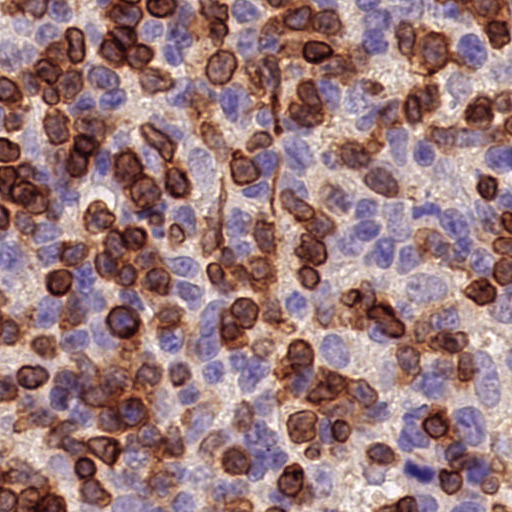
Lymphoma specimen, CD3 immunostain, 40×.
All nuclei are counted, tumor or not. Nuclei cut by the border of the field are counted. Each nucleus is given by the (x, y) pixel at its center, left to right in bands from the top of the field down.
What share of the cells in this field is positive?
54%: 129 of 241.
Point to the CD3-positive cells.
(33, 6); (75, 44); (111, 51); (123, 35); (126, 14); (130, 0); (137, 56); (160, 6); (213, 9); (217, 32)
(274, 2); (299, 18); (316, 50); (326, 22); (405, 37); (434, 49); (481, 4); (497, 33); (6, 88); (12, 121)
(29, 83); (47, 71); (49, 95); (55, 127); (70, 83); (91, 126); (154, 79); (220, 67); (263, 71); (304, 114)
(308, 93); (390, 111); (411, 109); (479, 112); (503, 101); (508, 124); (5, 178); (7, 151); (32, 171); (76, 164)
(84, 144); (127, 166); (158, 140); (176, 181); (214, 139); (244, 170); (259, 140); (353, 153); (381, 181); (442, 136)
(487, 187); (3, 217); (23, 221); (29, 196); (73, 254); (98, 217); (114, 244); (134, 236); (143, 192); (156, 218)
(176, 233); (264, 235); (296, 205); (310, 249); (320, 227); (503, 245); (507, 220); (58, 281); (105, 265); (126, 275)
(157, 280); (168, 316); (215, 272); (227, 256); (245, 311); (259, 267); (309, 276); (350, 297); (367, 293); (386, 319)
(480, 290); (503, 271); (10, 330); (32, 376); (43, 346); (114, 377); (122, 321); (149, 374); (179, 373); (231, 331)
(299, 352); (451, 340); (465, 366); (8, 388); (43, 417); (58, 433); (71, 445); (94, 396); (108, 419); (134, 411)
(149, 434); (174, 440); (211, 443); (242, 415); (302, 424); (321, 392); (341, 429); (362, 391); (435, 426); (6, 499)
(28, 499); (52, 503); (84, 467); (95, 492); (103, 448); (160, 483); (234, 461); (238, 505); (275, 509); (291, 479)
(312, 452); (381, 452); (385, 508); (405, 504); (448, 482); (460, 461); (490, 485); (497, 465); (500, 508)
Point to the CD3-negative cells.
(47, 30); (59, 9); (103, 2); (151, 29); (171, 53); (178, 34); (185, 13); (244, 10); (246, 43); (267, 42)
(327, 3); (367, 3); (374, 42); (377, 19); (450, 10); (471, 51); (85, 103); (103, 78); (112, 99); (181, 90)
(229, 103); (263, 118); (329, 95); (367, 119); (458, 86); (102, 162); (121, 138); (150, 159); (199, 164); (255, 190)
(265, 161); (292, 182); (296, 148); (329, 159); (396, 143); (422, 152); (468, 137); (499, 158); (45, 232); (47, 253)
(186, 216); (238, 223); (240, 247); (335, 200); (365, 207); (366, 229); (383, 251); (396, 220); (426, 209); (436, 243)
(452, 222); (461, 248); (487, 218); (505, 199); (11, 256); (48, 312); (76, 307); (84, 278); (130, 298); (145, 257)
(181, 265); (189, 293); (208, 317); (295, 304); (325, 315); (403, 310); (406, 259); (424, 287); (444, 318); (480, 260)
(501, 308); (65, 378); (73, 340); (84, 362); (102, 333); (171, 339); (207, 347); (213, 371); (237, 359); (252, 373)
(263, 346); (301, 380); (334, 351); (377, 332); (407, 358); (420, 330); (444, 367); (486, 378); (58, 399); (80, 385)
(80, 416); (189, 394); (199, 425); (264, 402); (265, 433); (325, 429); (378, 411); (411, 437); (416, 412); (430, 384)
(470, 423); (125, 503); (133, 452); (182, 502); (256, 470); (279, 498); (373, 474); (418, 471); (426, 503); (454, 449)
(468, 507); (477, 469)